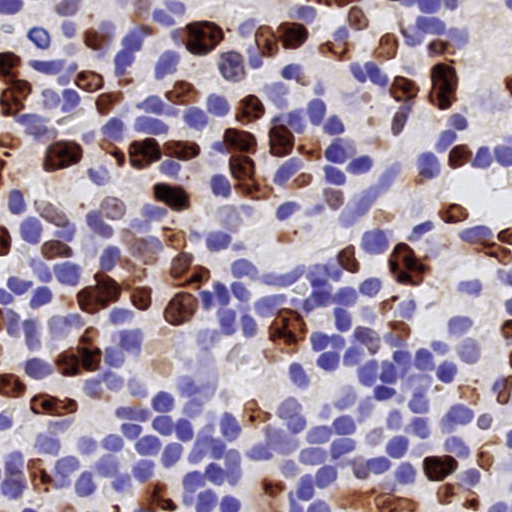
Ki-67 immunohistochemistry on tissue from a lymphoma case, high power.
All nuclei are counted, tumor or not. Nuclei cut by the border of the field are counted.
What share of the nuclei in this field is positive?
About 31%, of roughly 270 counted.